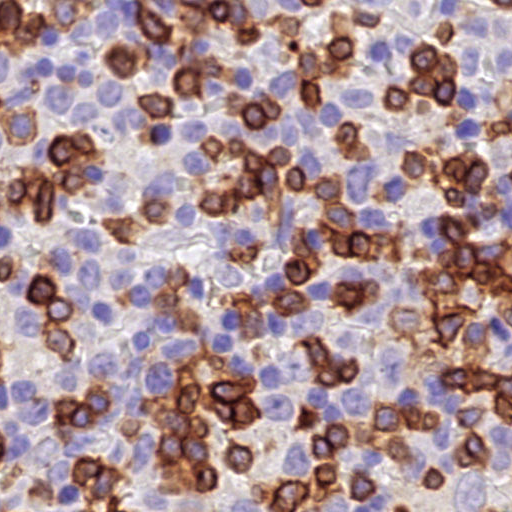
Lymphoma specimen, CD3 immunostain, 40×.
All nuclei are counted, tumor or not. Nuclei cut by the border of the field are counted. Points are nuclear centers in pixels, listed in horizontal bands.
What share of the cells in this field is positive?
50%: 104 of 207.
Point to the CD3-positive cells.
(9, 15) (30, 27) (121, 62) (153, 26) (192, 2) (219, 10) (237, 13) (290, 26) (307, 62) (311, 1)
(341, 47) (367, 19) (423, 56) (445, 31) (504, 2) (154, 105) (186, 80) (253, 115) (269, 108) (310, 93)
(396, 97) (424, 83) (443, 66) (443, 91) (500, 127) (16, 190) (58, 176) (59, 150) (72, 182) (82, 143)
(212, 145) (235, 146) (253, 161) (268, 181) (278, 155) (295, 178) (327, 187) (346, 138) (414, 164) (455, 168)
(475, 176) (43, 201) (119, 228) (154, 209) (212, 204) (248, 254) (299, 243) (338, 217) (340, 242) (359, 244)
(450, 194) (452, 231) (471, 208) (488, 210) (491, 252) (4, 266) (40, 290) (58, 310) (165, 299) (176, 277)
(290, 300) (296, 270) (347, 294) (443, 282) (463, 257) (480, 272) (60, 343) (317, 352) (326, 378) (347, 372)
(405, 320) (450, 324) (455, 376) (476, 333) (483, 378) (64, 407) (80, 417) (97, 402) (129, 426) (172, 421)
(187, 397) (198, 426) (222, 409) (228, 390) (243, 413) (321, 446) (338, 434) (384, 418) (411, 417) (431, 418)
(469, 415) (474, 445) (503, 408) (506, 385) (85, 469) (102, 483) (171, 448) (194, 449) (205, 478) (239, 457)
(288, 495) (325, 474) (361, 488) (433, 479)
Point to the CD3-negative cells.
(49, 35) (64, 13) (105, 24) (113, 4) (129, 12) (161, 55) (163, 3) (201, 46) (290, 4) (379, 51)
(402, 43) (447, 6) (468, 60) (2, 66) (17, 99) (19, 126) (44, 68) (58, 98) (66, 73) (83, 113)
(84, 78) (108, 94) (118, 121) (135, 118) (212, 87) (243, 78) (283, 82) (330, 115) (355, 97) (465, 98)
(39, 151) (92, 171) (160, 133) (160, 184) (191, 130) (195, 162) (289, 135) (309, 163) (359, 182) (394, 188)
(467, 128) (502, 184) (3, 234) (83, 238) (126, 255) (184, 214) (244, 236) (285, 221) (313, 239) (373, 219)
(429, 226) (438, 244) (507, 212) (18, 281) (61, 259) (76, 297) (89, 273) (101, 312) (120, 278) (138, 295)
(155, 276) (196, 287) (227, 274) (230, 319) (274, 281) (318, 290) (25, 322) (65, 379) (102, 365) (133, 367)
(140, 341) (158, 377) (165, 322) (178, 348) (221, 343) (240, 365) (270, 375) (274, 322) (306, 322) (499, 328)
(2, 397) (10, 428) (17, 446) (22, 389) (33, 413) (78, 442) (277, 407) (317, 397) (330, 413) (355, 400)
(408, 396) (433, 388) (442, 434) (450, 403) (499, 435) (43, 450) (59, 471) (67, 494) (143, 448) (296, 460)
(371, 457) (446, 463) (470, 492)